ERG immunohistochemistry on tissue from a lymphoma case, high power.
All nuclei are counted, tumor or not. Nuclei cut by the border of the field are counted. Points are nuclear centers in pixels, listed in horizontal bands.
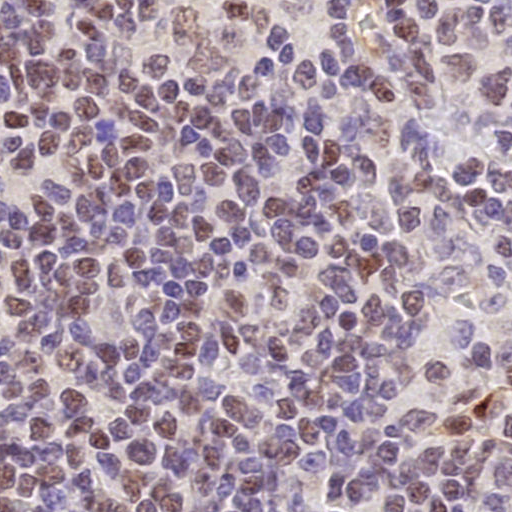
Positive:
(8, 54) (32, 44) (34, 7) (42, 30) (67, 54) (89, 30) (102, 10) (124, 3) (125, 25) (147, 9)
(185, 25) (200, 57) (217, 60) (229, 34) (236, 9) (259, 17) (277, 37) (336, 9) (337, 29) (345, 46)
(367, 22) (393, 2) (394, 15) (396, 62) (405, 29) (421, 63) (426, 8) (449, 24) (461, 63) (474, 12)
(498, 18) (15, 118) (17, 78) (31, 74) (38, 109) (47, 71) (60, 120) (70, 78) (85, 107) (94, 82)
(127, 80) (142, 121) (146, 98) (156, 65) (168, 91) (180, 110) (195, 85) (199, 116) (220, 92) (241, 121)
(247, 87) (257, 112) (273, 120) (304, 73) (354, 75) (381, 90) (420, 95) (495, 85) (12, 143) (24, 157)
(48, 142) (54, 190) (79, 137) (94, 166) (109, 154) (118, 183) (134, 143) (134, 167) (144, 188) (166, 135)
(183, 177) (212, 173) (218, 129) (230, 153) (245, 187) (262, 156) (303, 185) (310, 148) (314, 180) (329, 152)
(339, 174) (351, 150) (364, 169) (399, 191) (421, 180) (426, 150) (462, 174) (474, 164) (495, 176) (503, 137)
(508, 178) (9, 238) (41, 207) (42, 232) (67, 222) (83, 208) (98, 200) (115, 235) (156, 211) (158, 254)
(164, 236) (179, 215) (183, 243) (201, 228) (228, 210) (255, 222) (258, 252) (274, 207) (282, 230) (292, 208)
(307, 205) (326, 195) (338, 246) (341, 210) (394, 253) (408, 217) (438, 220) (442, 192) (444, 248) (474, 196)
(480, 217) (502, 245) (16, 304) (20, 272) (36, 318) (45, 260) (63, 273) (77, 304) (86, 267) (86, 286)
(113, 276) (134, 257) (191, 306) (195, 287) (202, 265) (222, 268) (236, 301) (270, 279) (279, 297) (287, 265)
(307, 319) (329, 305) (338, 282) (352, 258) (369, 265) (373, 310) (388, 279) (392, 313) (412, 301) (426, 288)
(451, 277) (493, 303) (5, 345) (6, 371) (33, 360) (70, 356) (90, 371) (107, 353) (129, 347) (159, 375)
(181, 370) (185, 348) (188, 330) (229, 341) (247, 332) (277, 349) (312, 358) (344, 362) (348, 320) (350, 342)
(372, 357) (389, 330) (407, 333) (437, 370) (481, 354) (505, 354) (12, 390) (14, 411) (37, 391) (40, 428)
(72, 399) (78, 426) (99, 439) (113, 387) (119, 428) (137, 412) (142, 390) (165, 426) (188, 401) (222, 427)
(233, 406) (240, 442) (252, 418) (286, 408) (306, 429) (314, 396) (333, 399) (369, 387) (370, 438) (375, 410)
(388, 389) (393, 431) (417, 418) (457, 424) (467, 394) (482, 405) (507, 425) (5, 504) (6, 474) (24, 459)
(25, 485) (48, 451) (49, 474) (73, 455) (83, 479) (87, 499) (108, 462) (111, 505) (134, 483) (142, 451)
(145, 505) (160, 488) (171, 502) (174, 461) (203, 481) (211, 456) (249, 465) (250, 484) (270, 481) (280, 449)
(334, 485) (358, 489) (388, 452) (394, 503) (406, 472) (418, 491) (430, 459) (437, 505) (449, 467) (451, 489)
(457, 507) (461, 448) (471, 472) (471, 490) (485, 449) (503, 473)
Negative:
(9, 15) (94, 52) (286, 54) (328, 63) (4, 88) (264, 66) (313, 118) (328, 89) (350, 127) (105, 129)
(164, 189) (188, 134) (203, 147) (277, 143) (411, 132) (3, 211) (16, 217) (72, 246) (96, 229) (125, 213)
(198, 200) (220, 244) (240, 236) (306, 246) (321, 221) (367, 241) (493, 207) (149, 275) (169, 312) (172, 288)
(178, 266) (239, 267) (496, 273) (51, 339) (82, 332) (131, 373) (144, 322) (149, 354) (208, 351) (249, 363)
(296, 378) (324, 341) (348, 382) (463, 331) (163, 393) (209, 387) (263, 394) (283, 432) (325, 422) (345, 442)
(354, 409) (51, 497) (189, 454) (225, 485) (252, 505) (312, 461) (496, 501)
81% of the counted nuclei are positive (246 of 303).